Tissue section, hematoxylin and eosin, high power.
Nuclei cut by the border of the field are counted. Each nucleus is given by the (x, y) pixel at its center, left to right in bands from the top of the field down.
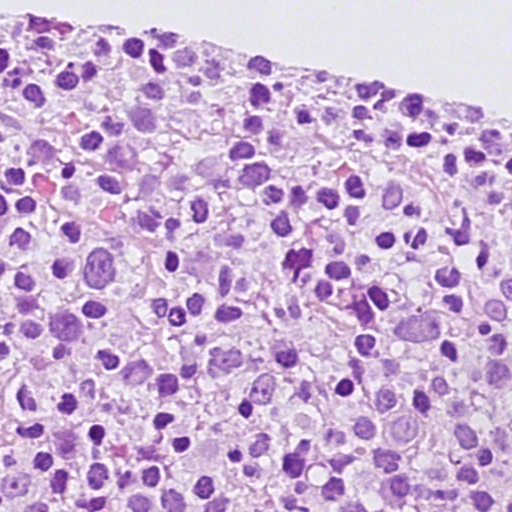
Nuclei:
(3, 58) (38, 24) (43, 42) (63, 27) (102, 47) (133, 46) (156, 60) (166, 39) (184, 56) (12, 77)
(33, 94) (67, 80) (74, 122) (87, 70) (112, 126) (141, 118) (152, 90) (194, 79) (194, 96) (212, 69)
(253, 124) (259, 93) (260, 64) (277, 86) (303, 116) (322, 74) (359, 111) (367, 89) (384, 97) (411, 104)
(450, 127) (473, 113) (14, 175) (42, 150) (43, 184) (68, 170) (71, 191) (91, 140) (109, 183) (122, 156)
(147, 185) (166, 160) (178, 182) (241, 150) (254, 173) (274, 136) (343, 169) (354, 186) (361, 135) (393, 140)
(418, 138) (450, 164) (473, 155) (480, 179) (490, 140) (508, 165) (2, 205) (19, 237) (25, 204) (71, 230)
(106, 212) (146, 221) (154, 210) (171, 223) (199, 209) (235, 240) (271, 194) (281, 223) (297, 196) (328, 197)
(339, 246) (352, 214) (385, 239) (392, 196) (407, 235) (408, 208) (419, 238) (460, 230) (482, 255) (495, 197)
(1, 266) (24, 281) (25, 304) (62, 266) (93, 308) (99, 268) (159, 306) (171, 261) (176, 315) (195, 303)
(224, 280) (227, 313) (241, 284) (278, 311) (294, 311) (298, 260) (323, 289) (337, 270) (361, 260) (362, 310)
(378, 297) (410, 256) (447, 276) (453, 302) (495, 309) (506, 287) (3, 347) (7, 328) (31, 328) (58, 350)
(64, 325) (107, 359) (135, 371) (166, 383) (188, 369) (200, 338) (225, 357) (287, 357) (356, 369) (365, 343)
(390, 366) (419, 327) (448, 350) (484, 328) (494, 370) (498, 343) (25, 398) (30, 431) (65, 438) (67, 403)
(89, 387) (96, 433) (162, 419) (180, 443) (245, 408) (259, 444) (262, 388) (304, 444) (334, 436) (344, 386)
(364, 427) (385, 400) (403, 428) (421, 401) (439, 385) (465, 436) (9, 460) (15, 483) (35, 507) (42, 460)
(58, 480) (91, 503) (96, 475) (119, 450) (124, 479) (138, 502) (146, 451) (150, 476) (172, 501) (204, 486)
(216, 504) (234, 455) (249, 469) (293, 464) (300, 486) (333, 488) (340, 462) (351, 507) (385, 459) (399, 485)
(446, 494) (468, 474) (481, 500) (485, 457)
The field holds 174 nuclei.